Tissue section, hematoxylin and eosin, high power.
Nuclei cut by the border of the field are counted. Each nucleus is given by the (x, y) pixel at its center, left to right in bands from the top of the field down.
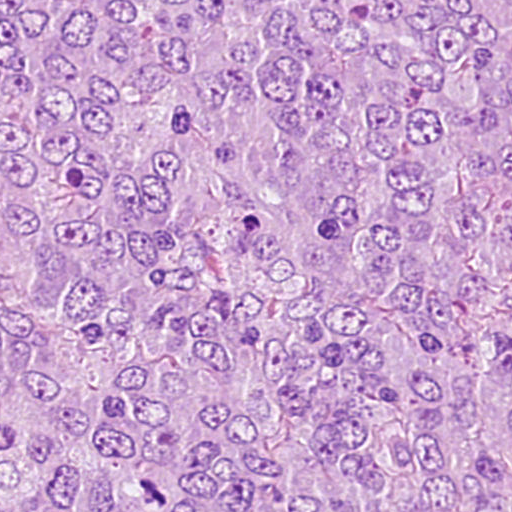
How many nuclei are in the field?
The field holds 139 nuclei.
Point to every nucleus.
(7, 30); (10, 6); (11, 56); (33, 21); (78, 27); (115, 47); (121, 10); (163, 21); (174, 54); (175, 1)
(183, 21); (209, 8); (243, 52); (279, 26); (299, 46); (322, 18); (350, 37); (358, 11); (385, 10); (389, 54)
(420, 18); (450, 43); (459, 5); (477, 28); (481, 57); (14, 84); (57, 103); (58, 66); (97, 119); (103, 90)
(148, 78); (180, 119); (211, 87); (278, 89); (285, 118); (289, 67); (319, 114); (323, 88); (381, 115); (399, 92)
(422, 127); (426, 74); (457, 116); (488, 118); (11, 137); (18, 169); (58, 146); (74, 176); (90, 187); (91, 159)
(165, 164); (225, 151); (284, 150); (331, 137); (344, 169); (380, 145); (407, 176); (479, 164); (505, 149); (506, 167)
(21, 218); (76, 232); (110, 245); (127, 193); (141, 248); (154, 194); (163, 240); (236, 196); (250, 222); (265, 245)
(328, 229); (345, 210); (385, 237); (414, 200); (471, 221); (81, 300); (119, 316); (157, 276); (158, 316); (180, 278)
(220, 303); (246, 307); (280, 269); (304, 305); (344, 319); (374, 280); (383, 262); (405, 296); (439, 308); (471, 286)
(15, 322); (17, 353); (91, 332); (131, 377); (174, 382); (178, 324); (201, 323); (211, 354); (249, 335); (275, 360)
(312, 330); (333, 353); (351, 378); (355, 348); (371, 359); (429, 342); (502, 342); (5, 436); (39, 447); (41, 385)
(74, 420); (113, 405); (113, 443); (150, 412); (158, 445); (214, 414); (240, 429); (292, 400); (324, 443); (350, 432)
(359, 406); (387, 394); (424, 386); (8, 474); (64, 485); (101, 496); (184, 505); (197, 484); (202, 453); (223, 468)
(237, 495); (262, 465); (302, 503); (361, 471); (404, 457); (427, 452); (437, 493); (472, 487); (487, 468)